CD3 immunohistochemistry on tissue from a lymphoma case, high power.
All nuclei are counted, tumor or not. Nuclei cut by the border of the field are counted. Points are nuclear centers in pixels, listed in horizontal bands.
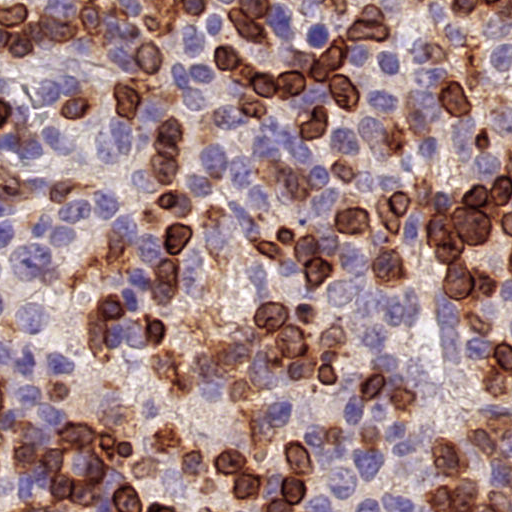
CD3-positive cells: 95 (48% of all counted)
Positive:
(4, 38); (13, 14); (20, 47); (34, 32); (58, 21); (89, 17); (148, 56); (150, 22); (193, 6); (226, 57)
(246, 25); (255, 7); (329, 60); (335, 6); (367, 31); (372, 13); (462, 7); (4, 112); (74, 108); (125, 100)
(252, 105); (264, 86); (290, 83); (315, 123); (344, 92); (454, 99); (11, 185); (62, 190); (163, 168); (166, 148)
(170, 130); (342, 170); (396, 141); (482, 140); (501, 190); (113, 248); (166, 200); (176, 237); (182, 207); (270, 250)
(285, 234); (305, 248); (352, 220); (387, 216); (399, 202); (434, 228); (449, 248); (471, 226); (475, 195); (506, 223)
(111, 309); (160, 294); (168, 272); (270, 316); (304, 313); (316, 271); (388, 265); (457, 280); (487, 284); (155, 331)
(166, 362); (234, 353); (291, 341); (301, 368); (326, 374); (328, 355); (332, 336); (478, 324); (495, 383); (502, 356)
(58, 390); (77, 432); (106, 440); (167, 436); (334, 435); (372, 386); (401, 396); (484, 443); (26, 452); (53, 458)
(62, 486); (84, 494); (125, 449); (126, 499); (160, 507); (191, 460); (229, 462); (247, 485); (279, 506); (293, 489)
(298, 457); (442, 499); (448, 457); (466, 494); (499, 501)